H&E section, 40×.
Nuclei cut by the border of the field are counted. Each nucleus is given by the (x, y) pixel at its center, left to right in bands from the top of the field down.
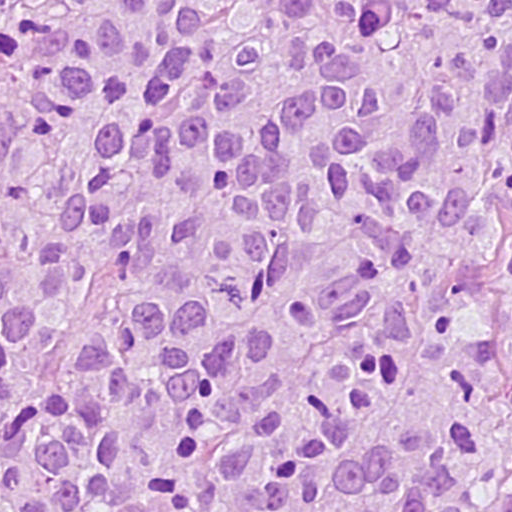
Nuclei:
(7, 43), (32, 26), (54, 42), (81, 47), (109, 39), (135, 4), (139, 52), (162, 38), (164, 5), (175, 61)
(186, 21), (204, 53), (246, 55), (295, 7), (296, 53), (323, 50), (344, 9), (367, 23), (436, 4), (490, 42)
(498, 6), (506, 56), (40, 70), (40, 125), (42, 102), (63, 110), (76, 81), (113, 89), (145, 124), (155, 90)
(208, 80), (228, 94), (297, 109), (332, 96), (339, 68), (368, 102), (440, 101), (462, 68), (488, 127), (498, 87)
(15, 190), (99, 178), (108, 139), (140, 145), (160, 151), (188, 181), (192, 131), (220, 178), (227, 145), (247, 170)
(269, 136), (274, 166), (301, 190), (319, 153), (337, 179), (347, 140), (377, 187), (387, 158), (407, 168), (424, 136)
(466, 135), (497, 171), (508, 180), (51, 251), (72, 211), (98, 212), (121, 234), (144, 228), (185, 228), (222, 248)
(244, 206), (254, 245), (277, 200), (307, 214), (418, 200), (452, 206), (475, 224), (52, 281), (78, 272), (133, 260)
(148, 319), (188, 317), (257, 286), (277, 262), (301, 313), (335, 290), (351, 306), (367, 269), (400, 257), (457, 289)
(1, 355), (17, 322), (93, 358), (117, 381), (128, 338), (174, 357), (219, 355), (258, 345), (340, 372), (368, 363)
(387, 367), (395, 321), (433, 351), (441, 323), (478, 351), (19, 421), (55, 404), (73, 435), (90, 411), (182, 384)
(186, 446), (193, 417), (204, 387), (258, 391), (270, 421), (312, 447), (319, 406), (334, 431), (359, 398), (409, 441)
(461, 384), (462, 437), (10, 477), (31, 507), (51, 455), (66, 495), (98, 484), (107, 449), (162, 484), (178, 501)
(206, 493), (235, 461), (274, 494), (286, 468), (309, 491), (349, 477), (376, 462), (387, 484), (413, 501), (435, 456)
(437, 480)
The field holds 141 nuclei.